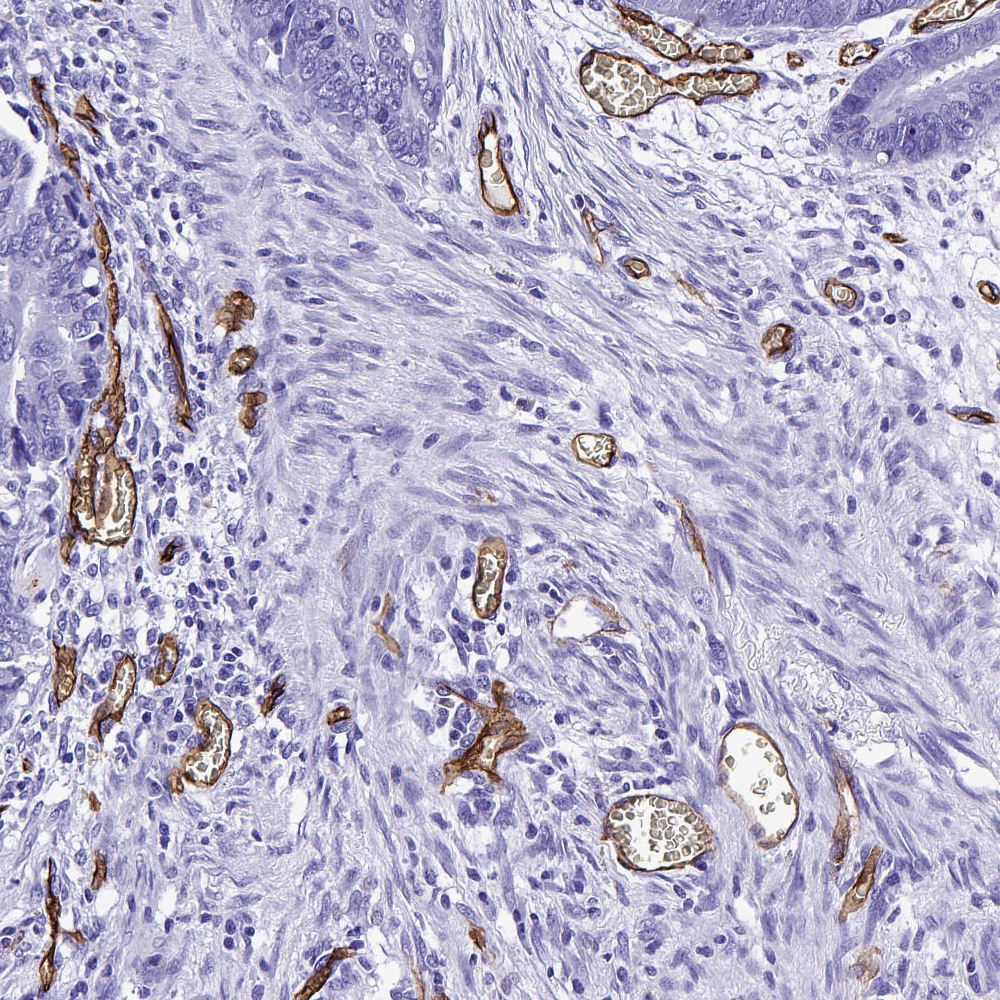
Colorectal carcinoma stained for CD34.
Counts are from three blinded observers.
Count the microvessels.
About 40 (median of the three counts; range 37 to 45).